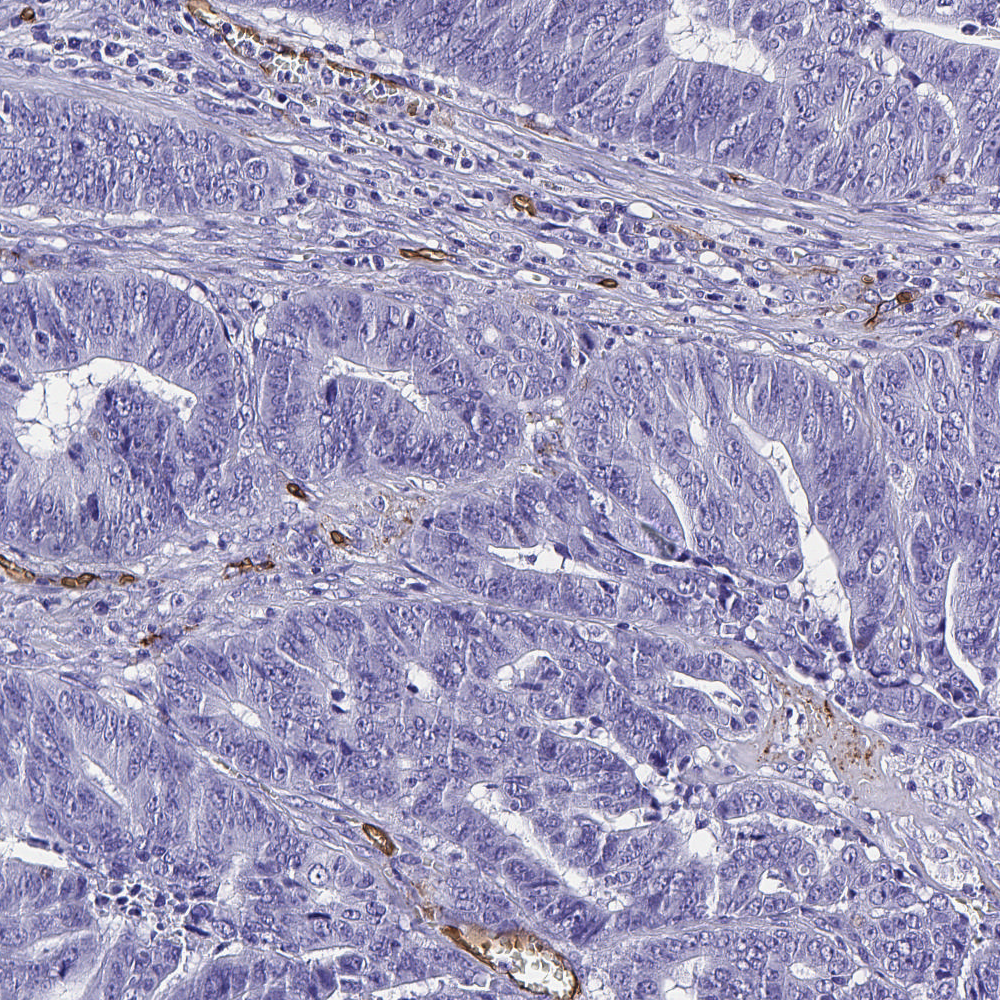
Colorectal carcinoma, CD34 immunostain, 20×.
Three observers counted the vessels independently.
Vessel count, median: 14
Range across observers: 10 to 17
Microvessel density: about 60 per mm²